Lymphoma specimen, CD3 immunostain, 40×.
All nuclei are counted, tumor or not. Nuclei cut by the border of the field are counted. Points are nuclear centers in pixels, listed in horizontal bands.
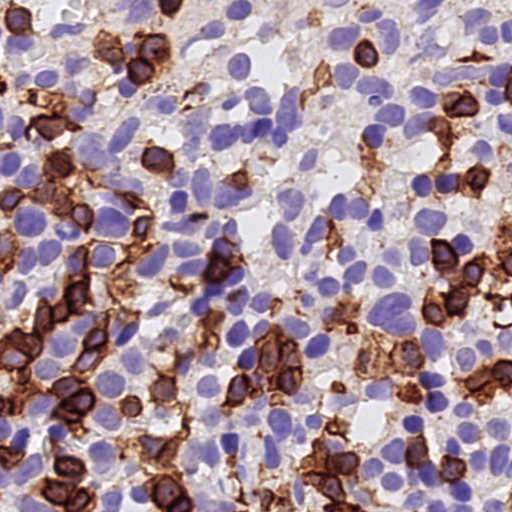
CD3-positive cells: 58 of 218 (27%)
Positive:
(17, 19) (106, 47) (154, 47) (169, 5) (365, 54) (48, 124) (139, 70) (462, 106) (508, 90) (44, 191)
(60, 162) (157, 159) (237, 179) (442, 131) (476, 177) (6, 249) (10, 199) (82, 215) (132, 199) (141, 225)
(442, 252) (42, 317) (60, 310) (77, 295) (217, 269) (433, 313) (456, 299) (471, 273) (507, 264) (14, 357)
(27, 342) (85, 360) (95, 338) (184, 362) (269, 354) (285, 380) (411, 354) (502, 371) (64, 385) (80, 401)
(131, 405) (149, 442) (163, 387) (236, 388) (337, 386) (409, 393) (9, 456) (54, 491) (69, 466) (77, 501)
(165, 490) (167, 452) (180, 505) (331, 488) (342, 507) (346, 462) (415, 449) (451, 468)
Negative:
(19, 42) (66, 29) (129, 48) (139, 11) (211, 29) (238, 9) (335, 2) (343, 36) (369, 16) (387, 35)
(425, 4) (472, 18) (488, 34) (506, 31) (14, 126) (21, 79) (46, 78) (69, 88) (75, 65) (80, 113)
(86, 96) (126, 87) (166, 105) (196, 122) (238, 66) (257, 99) (264, 124) (288, 111) (344, 74) (373, 100)
(374, 85) (390, 113) (417, 123) (422, 96) (441, 77) (469, 71) (493, 96) (499, 74) (505, 122) (10, 163)
(27, 175) (90, 150) (123, 134) (123, 181) (180, 177) (191, 148) (202, 185) (223, 136) (278, 136) (308, 160)
(373, 134) (421, 184) (445, 182) (481, 149) (29, 220) (48, 251) (66, 229) (110, 222) (178, 202) (181, 225)
(186, 248) (212, 228) (222, 248) (229, 196) (230, 225) (281, 240) (290, 203) (305, 249) (315, 229) (333, 237)
(337, 206) (345, 254) (358, 208) (375, 220) (419, 255) (428, 221) (461, 245) (18, 294) (26, 260) (46, 292)
(74, 264) (102, 256) (152, 260) (157, 308) (190, 266) (199, 306) (213, 289) (234, 276) (238, 302) (261, 301)
(307, 299) (310, 275) (328, 286) (354, 271) (382, 276) (387, 307) (392, 256) (47, 368) (60, 343) (82, 323)
(110, 383) (126, 333) (131, 360) (170, 332) (208, 359) (237, 333) (246, 359) (259, 328) (295, 326) (317, 345)
(399, 324) (430, 379) (431, 341) (465, 358) (484, 347) (505, 340) (4, 429) (19, 438) (41, 405) (57, 430)
(107, 416) (207, 385) (210, 415) (229, 441) (259, 402) (279, 422) (299, 433) (312, 420) (333, 445) (380, 388)
(413, 423) (435, 401) (451, 445) (463, 409) (467, 431) (497, 429) (3, 479) (28, 468) (31, 505) (102, 452)
(110, 500) (138, 493) (205, 450) (225, 506) (270, 453) (297, 490) (361, 497) (371, 468) (392, 480) (393, 450)
(411, 478) (414, 498) (427, 473) (436, 506) (460, 490) (463, 508) (477, 459) (493, 506) (498, 460) (509, 469)